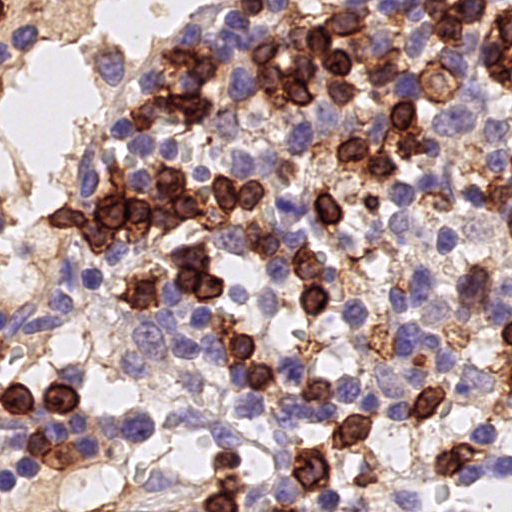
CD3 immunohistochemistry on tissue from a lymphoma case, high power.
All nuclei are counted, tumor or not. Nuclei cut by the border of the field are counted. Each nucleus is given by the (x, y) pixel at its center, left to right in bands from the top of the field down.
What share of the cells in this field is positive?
37% (67 positive).
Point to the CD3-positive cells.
(1, 11); (251, 6); (265, 52); (297, 37); (318, 39); (337, 62); (344, 22); (434, 7); (448, 27); (471, 9)
(490, 53); (505, 26); (144, 116); (189, 81); (270, 78); (299, 93); (303, 67); (342, 91); (383, 73); (402, 114)
(437, 80); (169, 181); (352, 149); (381, 163); (408, 145); (66, 217); (96, 235); (111, 210); (138, 210); (158, 217)
(186, 206); (191, 255); (212, 217); (223, 192); (250, 193); (253, 232); (269, 245); (326, 209); (371, 201); (436, 200)
(496, 196); (144, 293); (186, 278); (209, 287); (306, 264); (313, 299); (223, 324); (242, 345); (260, 375); (380, 341)
(456, 336); (507, 334); (17, 399); (37, 443); (59, 399); (317, 388); (354, 429); (427, 401); (62, 456); (219, 503)
(227, 460); (230, 483); (310, 472); (365, 478); (369, 459); (446, 463); (463, 452)